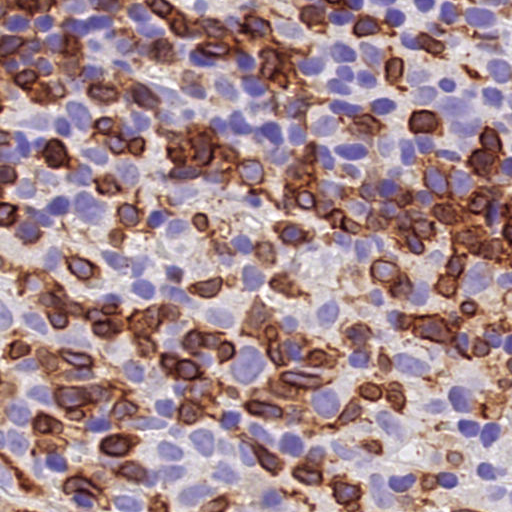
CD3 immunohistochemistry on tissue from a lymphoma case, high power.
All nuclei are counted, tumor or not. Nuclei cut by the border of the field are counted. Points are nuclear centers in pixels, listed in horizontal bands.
Positive:
(2, 6); (10, 44); (26, 57); (28, 4); (34, 45); (71, 45); (109, 5); (159, 6); (179, 23); (212, 27)
(216, 48); (256, 24); (269, 61); (311, 14); (365, 27); (429, 43); (10, 65); (26, 76); (43, 66); (55, 88)
(102, 91); (104, 122); (143, 95); (367, 121); (393, 68); (421, 121); (4, 136); (6, 175); (54, 152); (106, 184)
(117, 143); (136, 145); (182, 171); (202, 148); (250, 171); (328, 188); (435, 180); (460, 182); (481, 161); (490, 138)
(5, 210); (27, 231); (128, 213); (200, 221); (265, 251); (292, 233); (305, 199); (334, 217); (350, 225); (375, 221)
(389, 208); (403, 220); (414, 243); (423, 228); (443, 212); (468, 240); (478, 202); (492, 213); (508, 232); (50, 299)
(58, 319); (79, 267); (95, 316); (109, 309); (170, 312); (208, 287); (255, 312); (285, 285); (385, 270); (401, 288)
(446, 285); (454, 265); (468, 307); (18, 349); (45, 358); (76, 357); (78, 374); (100, 329); (144, 321); (167, 359)
(187, 369); (192, 342); (210, 339); (225, 350); (270, 331); (275, 352); (300, 378); (316, 356); (356, 335); (384, 363)
(433, 328); (480, 347); (47, 424); (71, 396); (75, 414); (98, 393); (115, 444); (122, 408); (189, 411); (200, 387)
(231, 391); (262, 408); (349, 413); (369, 391); (395, 398); (79, 484); (132, 471); (157, 504); (215, 505); (261, 453)
(308, 475); (316, 453); (345, 492); (428, 480); (454, 458)
Negative:
(16, 23); (42, 22); (53, 41); (75, 6); (75, 26); (93, 44); (99, 21); (121, 45); (138, 12); (149, 29)
(198, 59); (199, 6); (231, 21); (244, 60); (289, 29); (340, 16); (341, 51); (353, 2); (371, 54); (383, 1)
(393, 17); (407, 40); (423, 4); (447, 13); (478, 17); (62, 125); (78, 114); (92, 71); (122, 64); (140, 120)
(164, 115); (188, 112); (195, 90); (217, 123); (226, 88); (238, 123); (251, 84); (296, 107); (311, 65); (323, 125)
(336, 86); (344, 107); (345, 73); (366, 78); (382, 106); (416, 77); (424, 94); (446, 84); (452, 106); (465, 127)
(491, 96); (498, 69); (8, 155); (21, 143); (24, 188); (38, 142); (79, 175); (95, 154); (129, 130); (130, 174)
(272, 132); (278, 156); (295, 134); (325, 157); (350, 150); (350, 170); (367, 191); (387, 187); (406, 151); (423, 143)
(448, 154); (506, 165); (38, 215); (57, 204); (88, 206); (155, 219); (176, 225); (241, 243); (342, 239); (354, 206)
(362, 246); (378, 241); (423, 197); (4, 315); (31, 283); (51, 259); (110, 297); (112, 258); (138, 264); (143, 288)
(174, 272); (175, 293); (218, 317); (252, 277); (328, 312); (375, 297); (394, 318); (419, 292); (475, 278); (504, 280)
(26, 364); (35, 322); (133, 369); (173, 345); (206, 359); (247, 364); (288, 324); (291, 349); (359, 359); (407, 364)
(462, 340); (492, 338); (507, 345); (509, 364); (1, 439); (15, 441); (16, 413); (40, 394); (98, 424); (147, 423)
(164, 407); (177, 429); (178, 387); (202, 440); (230, 418); (259, 433); (290, 444); (324, 401); (387, 422); (433, 405)
(459, 398); (468, 428); (489, 434); (4, 476); (56, 462); (82, 501); (125, 502); (150, 478); (168, 451); (172, 473)
(193, 494); (225, 472); (245, 454); (271, 496); (342, 450); (375, 480); (382, 498); (401, 481); (448, 478); (485, 471)
43% of the counted nuclei are positive (115 of 265).